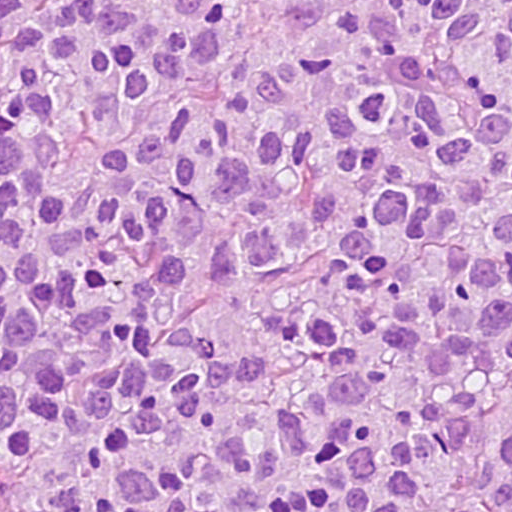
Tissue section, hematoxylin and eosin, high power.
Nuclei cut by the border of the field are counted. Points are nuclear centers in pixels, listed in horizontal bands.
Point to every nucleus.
(8, 6); (26, 37); (63, 45); (65, 17); (84, 9); (99, 61); (111, 19); (122, 53); (176, 41); (187, 5)
(205, 46); (213, 13); (303, 16); (348, 21); (381, 29); (386, 48); (395, 3); (423, 1); (444, 7); (462, 25)
(501, 46); (4, 124); (15, 105); (27, 75); (38, 102); (135, 84); (166, 64); (178, 124); (238, 71); (239, 103)
(270, 90); (286, 71); (314, 65); (339, 122); (371, 106); (410, 68); (427, 111); (448, 75); (473, 81); (488, 100)
(492, 127); (9, 154); (31, 180); (43, 148); (114, 159); (148, 149); (184, 170); (204, 146); (220, 130); (231, 178)
(269, 147); (300, 146); (346, 158); (369, 156); (393, 173); (420, 139); (454, 150); (470, 191); (497, 162); (7, 195)
(9, 232); (50, 208); (64, 241); (90, 233); (107, 209); (133, 228); (155, 212); (257, 206); (260, 246); (323, 205)
(355, 245); (359, 221); (390, 206); (416, 223); (427, 192); (443, 220); (503, 228); (1, 275); (1, 307); (26, 268)
(44, 291); (65, 289); (93, 278); (107, 256); (138, 312); (143, 290); (170, 269); (220, 262); (274, 273); (333, 269)
(355, 281); (374, 263); (393, 287); (404, 312); (435, 304); (456, 261); (461, 292); (483, 273); (495, 317); (508, 263)
(7, 359); (20, 327); (49, 379); (89, 320); (109, 379); (121, 331); (133, 380); (141, 339); (160, 369); (179, 337)
(185, 383); (203, 347); (218, 373); (247, 369); (290, 331); (322, 333); (341, 355); (366, 325); (374, 375); (401, 338)
(438, 361); (458, 343); (482, 357); (508, 347); (6, 406); (18, 442); (42, 405); (69, 418); (98, 404); (115, 439)
(146, 422); (148, 402); (188, 403); (206, 418); (286, 420); (315, 403); (343, 428); (348, 388); (362, 432); (404, 417)
(430, 412); (457, 431); (464, 400); (66, 499); (93, 456); (104, 506); (129, 509); (135, 486); (169, 481); (176, 506)
(187, 466); (230, 448); (241, 465); (278, 505); (297, 500); (317, 497); (326, 452); (357, 498); (361, 462); (387, 508)
(401, 452); (402, 485); (484, 475); (502, 494); (506, 451)
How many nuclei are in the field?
The field holds 165 nuclei.